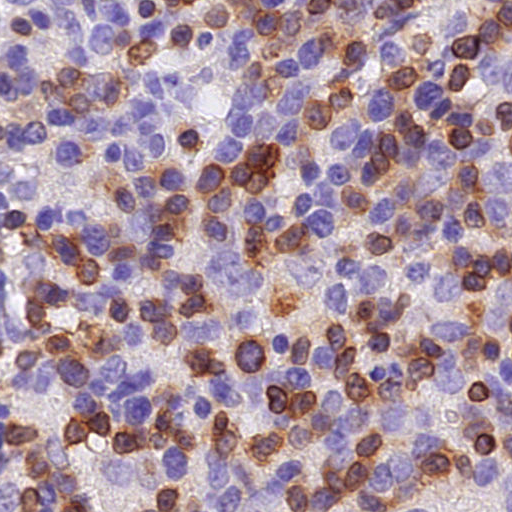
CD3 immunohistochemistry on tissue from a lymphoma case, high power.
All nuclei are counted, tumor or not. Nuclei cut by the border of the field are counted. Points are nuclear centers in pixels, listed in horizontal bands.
Positive:
(20, 26), (124, 38), (141, 51), (146, 8), (171, 2), (181, 34), (216, 17), (266, 23), (290, 22), (318, 6)
(353, 52), (466, 47), (489, 31), (505, 14), (68, 75), (79, 102), (110, 93), (316, 114), (341, 100), (401, 78)
(458, 77), (485, 126), (504, 114), (172, 178), (188, 138), (209, 178), (255, 167), (379, 162), (388, 144), (409, 129)
(459, 137), (468, 178), (14, 219), (65, 248), (119, 253), (124, 199), (164, 232), (177, 203), (216, 228), (220, 201)
(253, 242), (290, 237), (355, 199), (376, 243), (402, 225), (430, 209), (473, 215), (35, 314), (44, 291), (88, 269)
(119, 309), (155, 309), (190, 283), (194, 306), (366, 308), (387, 309), (461, 257), (472, 282), (481, 266), (501, 261)
(27, 359), (58, 344), (71, 370), (164, 332), (199, 360), (250, 355), (300, 350), (336, 336), (344, 361), (379, 341)
(417, 371), (430, 347), (490, 349), (21, 435), (74, 432), (99, 424), (125, 442), (158, 440), (163, 420), (184, 439)
(221, 420), (225, 444), (266, 447), (276, 398), (298, 437), (301, 404), (321, 421), (356, 387), (369, 445), (388, 390)
(477, 392), (477, 427), (485, 443), (28, 499), (63, 482), (74, 507), (166, 499), (296, 498), (323, 498), (346, 477)
(370, 502), (435, 465), (463, 464)
CD3-positive cells: 103 (52% of all counted)